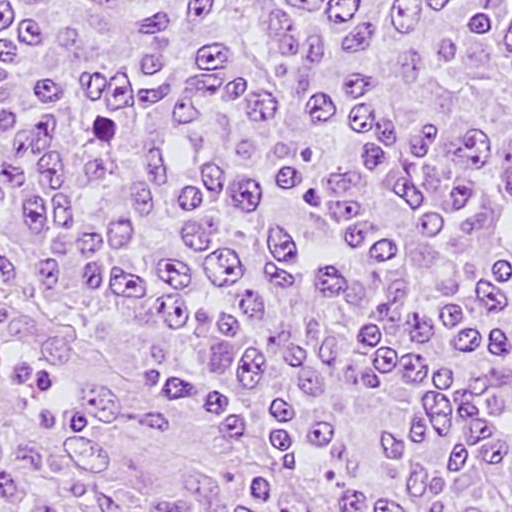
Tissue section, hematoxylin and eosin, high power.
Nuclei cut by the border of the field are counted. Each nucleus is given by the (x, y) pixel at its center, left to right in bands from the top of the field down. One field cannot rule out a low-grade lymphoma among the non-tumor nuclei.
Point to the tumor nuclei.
(5, 14), (7, 50), (28, 32), (152, 23), (197, 9), (211, 56), (279, 20), (284, 43), (312, 51), (341, 9)
(358, 37), (405, 14), (47, 90), (91, 84), (118, 92), (153, 93), (184, 109), (203, 83), (259, 105), (319, 107)
(357, 85), (361, 117), (409, 64), (11, 175), (20, 142), (42, 133), (52, 168), (155, 167), (211, 176), (341, 182)
(385, 131), (473, 148), (34, 214), (62, 209), (88, 243), (117, 233), (141, 198), (189, 197), (194, 235), (244, 193)
(280, 244), (343, 209), (358, 231), (382, 250), (408, 192), (430, 223), (460, 195), (473, 223), (47, 272), (92, 274)
(126, 282), (171, 310), (172, 273), (222, 267), (251, 304), (277, 275), (329, 283), (380, 311), (396, 290), (450, 315)
(489, 295), (22, 325), (55, 351), (202, 322), (220, 356), (227, 323), (250, 368), (278, 338), (295, 354), (310, 380)
(370, 335), (384, 359), (393, 320), (413, 367), (418, 328), (443, 378), (466, 340), (98, 402), (177, 388), (215, 401)
(232, 425), (279, 439), (281, 409), (320, 433), (391, 445), (417, 429), (437, 411), (479, 430), (85, 454), (201, 486)
(259, 487), (352, 501), (386, 505), (416, 479), (457, 457), (493, 450)
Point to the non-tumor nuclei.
(66, 36), (150, 63), (160, 43), (306, 3), (436, 4), (447, 48), (479, 23), (2, 73), (6, 119), (234, 88)
(279, 70), (300, 81), (94, 169), (104, 128), (244, 148), (281, 149), (287, 177), (306, 154), (371, 156), (406, 164)
(417, 145), (428, 133), (430, 177), (57, 246), (210, 222), (312, 198), (423, 254), (2, 313), (6, 268), (29, 289)
(354, 292), (447, 287), (469, 270), (501, 270), (21, 372), (43, 380), (150, 376), (157, 354), (313, 329), (328, 350)
(350, 374), (369, 378), (494, 377), (498, 342), (46, 418), (77, 421), (151, 419), (221, 444), (466, 409), (469, 390)
(494, 404), (6, 484), (31, 455), (78, 488), (105, 502), (288, 460), (292, 502), (329, 474), (338, 452), (351, 466)
(435, 484)
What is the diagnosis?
Diffuse large B-cell lymphoma (DLBCL).
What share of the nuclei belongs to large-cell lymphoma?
96 of 157 nuclei (61%) belong to lymphoma cells.
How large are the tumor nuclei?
The typical tumor nucleus covers about 2.0 times the area of a non-tumor nucleus.